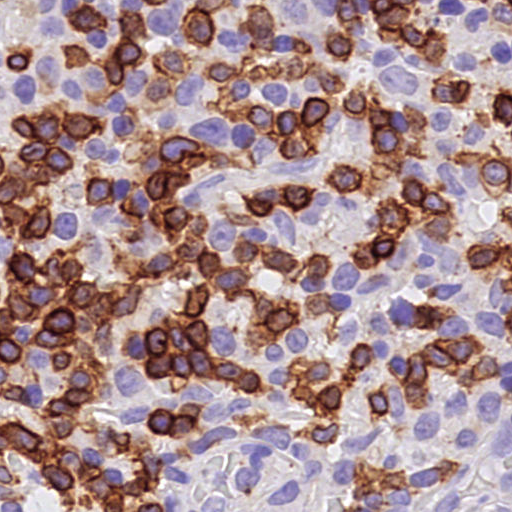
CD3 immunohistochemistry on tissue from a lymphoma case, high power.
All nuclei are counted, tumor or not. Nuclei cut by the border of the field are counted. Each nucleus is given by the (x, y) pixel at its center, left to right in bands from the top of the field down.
46% of the counted nuclei are positive (111 of 240).
Positive:
(17, 62) (75, 56) (85, 18) (128, 52) (132, 25) (154, 1) (172, 62) (199, 26) (210, 4) (259, 22)
(339, 45) (346, 10) (381, 4) (392, 17) (412, 35) (23, 127) (47, 126) (77, 125) (114, 70) (158, 89)
(221, 72) (260, 116) (287, 121) (314, 111) (354, 102) (378, 118) (443, 93) (462, 89) (503, 108) (0, 164)
(8, 189) (33, 150) (58, 160) (98, 190) (155, 184) (176, 148) (176, 182) (192, 161) (291, 148) (344, 177)
(386, 141) (411, 190) (494, 172) (37, 223) (174, 218) (189, 248) (197, 224) (245, 252) (258, 205) (297, 197)
(365, 254) (384, 247) (392, 216) (433, 202) (507, 213) (18, 306) (22, 264) (40, 295) (70, 268) (84, 293)
(127, 301) (159, 263) (196, 301) (208, 263) (263, 307) (279, 260) (279, 319) (317, 303) (318, 265) (426, 317)
(483, 258) (6, 322) (8, 350) (54, 326) (60, 360) (102, 330) (156, 340) (158, 366) (175, 337) (180, 364)
(197, 333) (200, 362) (229, 371) (249, 382) (317, 371) (360, 355) (416, 369) (437, 356) (460, 349) (483, 368)
(2, 442) (15, 392) (24, 436) (56, 407) (61, 427) (76, 397) (122, 438) (160, 420) (183, 424) (301, 392)
(330, 396) (378, 404) (414, 394) (3, 475) (57, 476) (88, 473) (99, 488) (113, 503) (132, 487) (149, 507)
(150, 463)
Negative:
(46, 5) (51, 25) (68, 4) (96, 38) (131, 4) (161, 21) (232, 40) (282, 43) (325, 5) (363, 5)
(383, 57) (404, 0) (412, 59) (451, 7) (463, 60) (476, 18) (500, 51) (502, 12) (25, 88) (48, 69)
(70, 88) (94, 78) (117, 103) (122, 125) (134, 81) (166, 119) (188, 89) (240, 89) (274, 92) (294, 101)
(309, 84) (326, 81) (397, 79) (398, 122) (440, 119) (66, 142) (93, 148) (111, 156) (120, 187) (149, 165)
(210, 130) (211, 180) (242, 136) (262, 149) (380, 171) (411, 169) (446, 145) (449, 179) (473, 135) (63, 225)
(102, 214) (139, 202) (192, 198) (221, 234) (255, 235) (266, 194) (284, 224) (310, 214) (323, 198) (439, 225)
(232, 278) (310, 283) (339, 301) (344, 277) (372, 284) (397, 258) (401, 311) (422, 280) (425, 259) (447, 290)
(494, 293) (506, 304) (2, 375) (23, 334) (36, 359) (79, 379) (127, 380) (135, 347) (222, 340) (274, 352)
(278, 377) (296, 340) (347, 330) (379, 323) (380, 348) (398, 364) (452, 325) (489, 322) (506, 368) (506, 383)
(32, 395) (135, 413) (196, 393) (209, 439) (216, 411) (239, 403) (272, 435) (274, 395) (323, 433) (359, 441)
(395, 400) (427, 425) (455, 404) (464, 437) (488, 405) (11, 507) (70, 460) (91, 456) (113, 476) (169, 457)
(175, 474) (199, 493) (211, 468) (212, 504) (223, 488) (231, 461) (246, 448) (246, 477) (254, 460) (262, 450)
(285, 494) (299, 449) (312, 467) (343, 471) (372, 500) (388, 461) (399, 496) (423, 477) (447, 502)